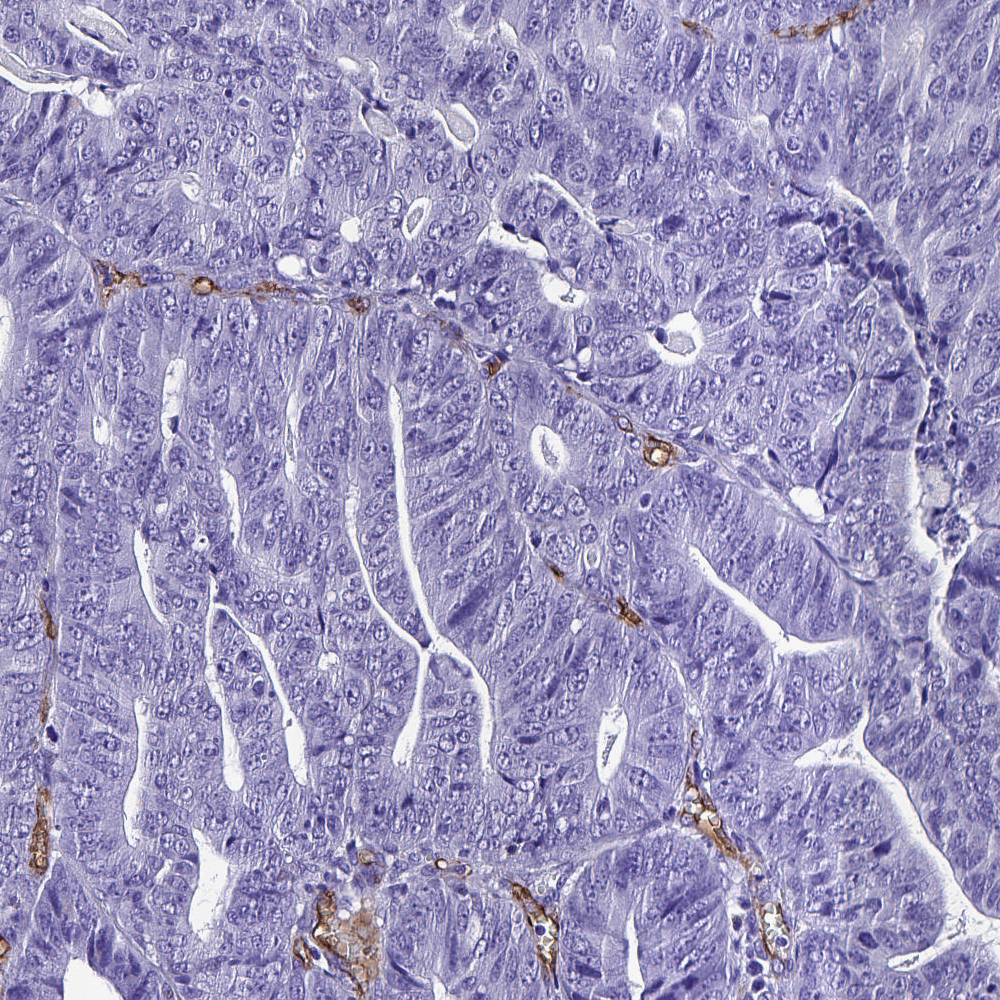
CD34 immunohistochemistry of colorectal cancer; the field is about 0.5 mm wide.
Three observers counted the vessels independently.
Vessel count, median: 18
Range across observers: 9 to 23
Microvessel density: about 70 per mm²